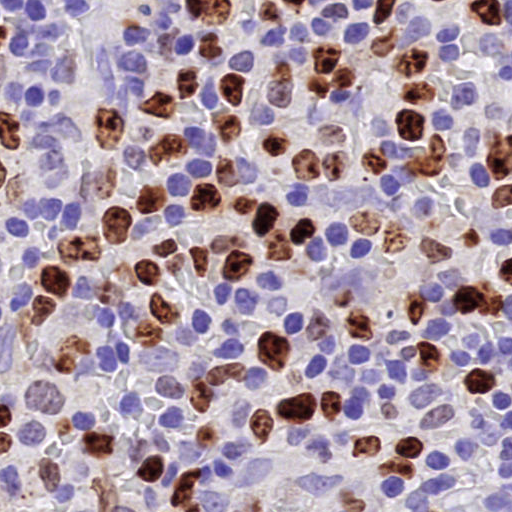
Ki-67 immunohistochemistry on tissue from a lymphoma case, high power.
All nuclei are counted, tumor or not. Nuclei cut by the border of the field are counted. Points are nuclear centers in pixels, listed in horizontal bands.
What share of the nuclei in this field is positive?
44% (100 positive).
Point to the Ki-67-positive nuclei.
(2, 32) (167, 41) (209, 10) (209, 46) (240, 60) (268, 10) (294, 2) (326, 57) (335, 11) (383, 10)
(384, 42) (412, 61) (486, 10) (64, 68) (159, 105) (187, 81) (229, 127) (232, 88) (279, 94) (281, 73)
(317, 85) (342, 76) (409, 124) (418, 92) (2, 173) (8, 131) (13, 188) (106, 177) (109, 128) (134, 156)
(167, 148) (226, 173) (274, 143) (305, 164) (331, 133) (333, 165) (373, 161) (431, 158) (501, 157) (81, 248)
(115, 223) (149, 199) (163, 247) (204, 196) (223, 243) (244, 203) (264, 217) (278, 246) (303, 230) (366, 222)
(394, 237) (434, 249) (471, 237) (502, 196) (41, 309) (54, 279) (109, 291) (147, 270) (161, 309) (174, 262)
(200, 258) (235, 263) (344, 297) (414, 310) (467, 298) (490, 301) (505, 269) (64, 363) (82, 347) (148, 333)
(225, 373) (272, 348) (317, 324) (358, 324) (408, 352) (428, 355) (479, 380) (4, 414) (4, 440) (42, 397)
(61, 426) (98, 444) (159, 440) (167, 386) (200, 396) (204, 435) (260, 423) (296, 407) (330, 403) (368, 445)
(389, 410) (408, 446) (437, 416) (49, 475) (104, 494) (138, 449) (151, 468) (184, 485) (350, 501) (398, 467)